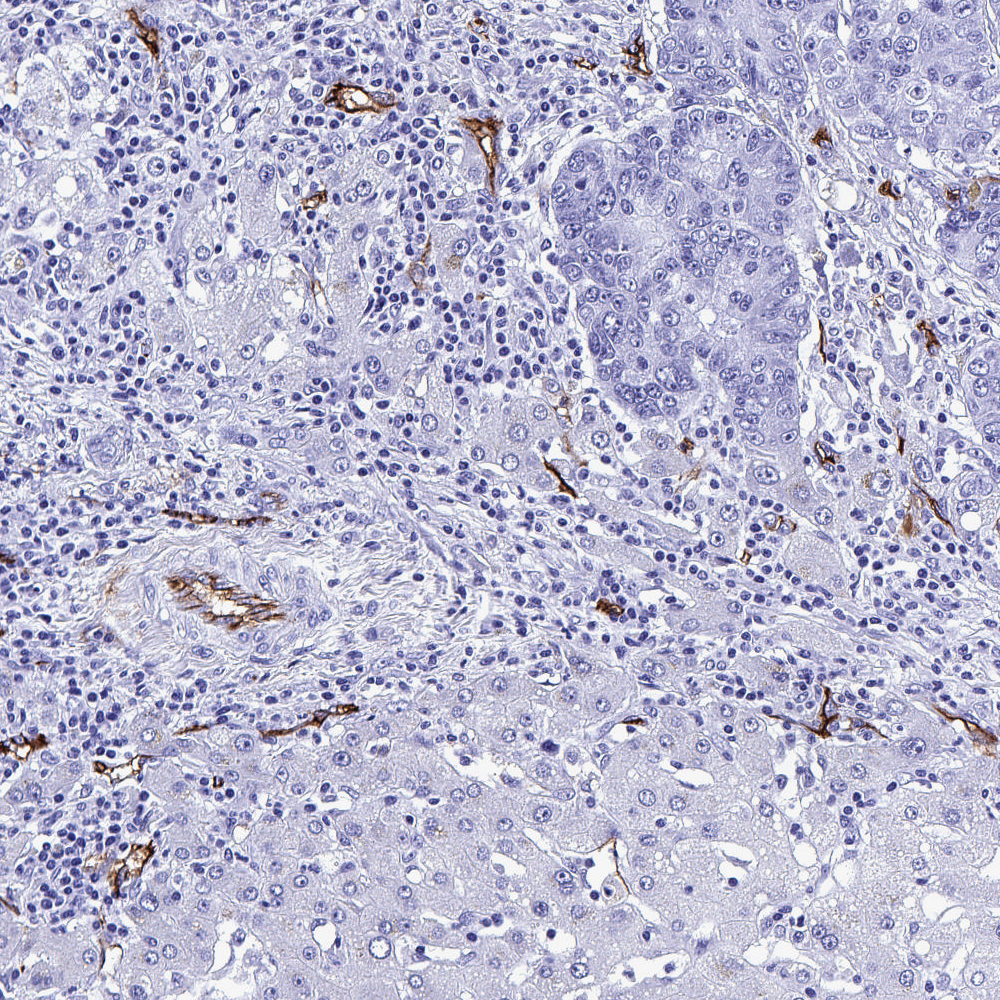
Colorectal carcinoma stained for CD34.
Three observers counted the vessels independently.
The field holds about 30 CD34-positive vessels, or roughly 120 per mm². The observers' counts ran from 24 to 39.